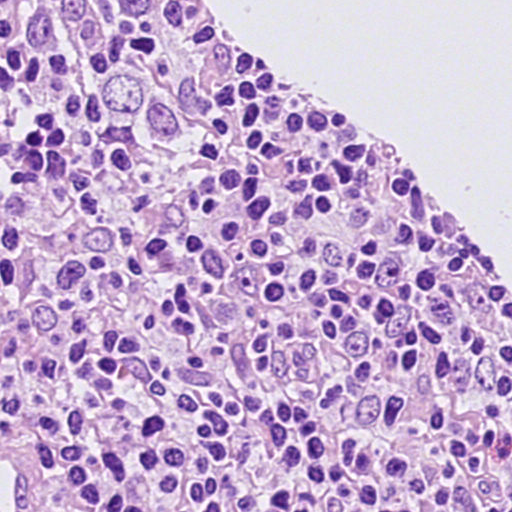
Tissue section, hematoxylin and eosin, high power.
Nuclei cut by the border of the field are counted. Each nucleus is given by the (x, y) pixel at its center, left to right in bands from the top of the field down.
Nuclei:
(4, 27) (13, 59) (38, 29) (56, 62) (73, 8) (87, 29) (98, 62) (105, 9) (115, 47) (125, 27)
(135, 6) (143, 44) (145, 26) (172, 12) (190, 11) (203, 34) (221, 57) (243, 62) (260, 63) (5, 79)
(31, 69) (43, 120) (56, 83) (73, 103) (92, 108) (122, 93) (161, 119) (162, 68) (187, 90) (202, 105)
(219, 124) (224, 95) (246, 90) (250, 114) (263, 80) (271, 107) (293, 122) (317, 120) (338, 118) (3, 148)
(16, 177) (19, 151) (30, 177) (33, 137) (33, 160) (54, 164) (55, 136) (78, 180) (85, 137) (97, 156)
(118, 132) (119, 159) (207, 184) (208, 150) (229, 178) (248, 187) (252, 168) (254, 139) (269, 149) (296, 184)
(304, 165) (320, 182) (342, 170) (353, 151) (360, 178) (370, 157) (400, 186) (408, 173) (9, 237) (14, 205)
(59, 192) (88, 203) (98, 239) (125, 234) (141, 202) (155, 245) (173, 214) (193, 199) (193, 243) (207, 205)
(229, 230) (236, 253) (257, 206) (258, 247) (276, 238) (278, 217) (305, 207) (307, 246) (322, 203) (331, 254)
(353, 192) (358, 216) (368, 246) (402, 233) (416, 203) (425, 243) (436, 224) (463, 253) (474, 250) (6, 270)
(27, 272) (44, 317) (65, 304) (69, 272) (85, 293) (96, 261) (114, 279) (133, 265) (167, 307) (179, 292)
(182, 305) (206, 286) (211, 263) (247, 278) (250, 311) (273, 290) (276, 267) (307, 277) (316, 297) (329, 276)
(335, 310) (337, 294) (350, 260) (364, 300) (365, 269) (387, 272) (394, 316) (403, 291) (424, 279) (442, 311)
(445, 289) (454, 263) (478, 296) (485, 262) (496, 292) (507, 309) (7, 380) (10, 346) (23, 325) (29, 364)
(48, 366) (55, 339) (77, 349) (78, 324) (83, 369) (103, 382) (106, 364) (109, 340) (125, 345) (136, 367)
(148, 321) (154, 361) (165, 372) (182, 325) (194, 360) (194, 376) (216, 350) (222, 337) (238, 355) (259, 342)
(261, 362) (263, 323) (278, 364) (283, 330) (296, 359) (301, 372) (308, 350) (328, 328) (337, 360) (347, 323)
(356, 343) (361, 369) (391, 358) (408, 358) (410, 337) (422, 383) (429, 332) (442, 364) (461, 372) (465, 334)
(477, 345) (485, 371) (506, 352) (5, 428) (11, 405) (37, 398) (48, 423) (74, 422) (91, 400) (113, 427)
(117, 403) (151, 425) (157, 387) (186, 402) (204, 430) (214, 397) (215, 420) (231, 407) (238, 444) (252, 403)
(265, 416) (278, 433) (283, 411) (299, 413) (307, 428) (330, 395) (367, 409) (392, 408) (436, 419) (470, 436)
(488, 437) (491, 410) (503, 386) (20, 490) (44, 454) (70, 452) (77, 474) (89, 492) (114, 465) (114, 503)
(132, 508) (148, 458) (167, 483) (173, 456) (196, 491) (201, 463) (210, 485) (212, 507) (214, 448) (246, 503)
(280, 499) (290, 455) (314, 448) (315, 473) (334, 504) (335, 472) (342, 490) (348, 450) (361, 460) (367, 494)
(396, 466) (416, 484) (441, 496) (448, 470) (457, 448) (462, 496) (473, 463) (483, 486) (501, 448)
The field holds 249 nuclei.